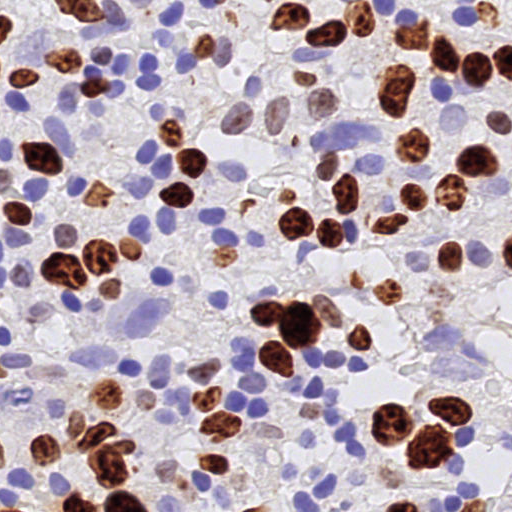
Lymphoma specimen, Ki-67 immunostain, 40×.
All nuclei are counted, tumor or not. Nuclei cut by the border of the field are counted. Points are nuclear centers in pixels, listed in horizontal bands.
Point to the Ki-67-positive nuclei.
(3, 28), (63, 59), (80, 9), (100, 54), (112, 12), (204, 46), (290, 16), (327, 34), (359, 18), (413, 36)
(445, 56), (488, 13), (504, 61), (23, 78), (93, 86), (237, 119), (277, 115), (304, 78), (321, 103), (396, 89)
(476, 69), (498, 122), (4, 179), (42, 157), (171, 133), (192, 162), (327, 166), (413, 146), (478, 161), (17, 213)
(65, 236), (97, 195), (129, 249), (177, 195), (287, 196), (295, 223), (330, 233), (346, 194), (389, 224), (413, 197)
(508, 252), (22, 272), (40, 312), (64, 271), (99, 256), (110, 288), (224, 256), (266, 313), (328, 310), (388, 292)
(450, 256), (46, 371), (204, 370), (252, 382), (276, 358), (299, 325), (359, 338), (75, 423), (94, 435), (107, 394)
(124, 446), (144, 398), (207, 398), (221, 426), (267, 430), (310, 409), (391, 424), (429, 447), (451, 410), (1, 456)
(10, 510), (44, 449), (77, 504), (107, 466), (121, 502), (166, 469), (213, 463), (390, 476), (402, 507), (474, 506)
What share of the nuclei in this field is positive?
47% (80 positive).